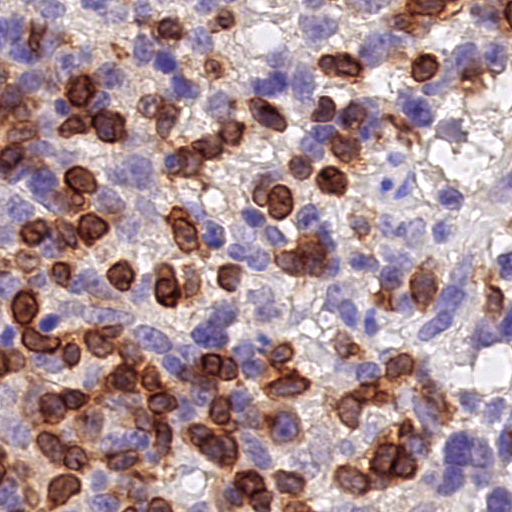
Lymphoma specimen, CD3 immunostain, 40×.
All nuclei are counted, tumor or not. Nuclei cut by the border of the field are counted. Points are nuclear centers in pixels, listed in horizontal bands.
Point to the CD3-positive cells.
(34, 40), (168, 28), (225, 18), (401, 21), (425, 7), (508, 13), (71, 126), (80, 90), (104, 126), (150, 103)
(166, 120), (213, 68), (266, 114), (324, 110), (327, 65), (346, 65), (360, 115), (424, 67), (9, 156), (20, 135)
(80, 179), (189, 161), (207, 146), (231, 132), (261, 190), (299, 167), (331, 181), (337, 142), (33, 231), (66, 231)
(77, 198), (91, 227), (185, 234), (279, 201), (23, 306), (26, 260), (61, 273), (121, 274), (166, 285), (192, 283)
(228, 275), (288, 262), (322, 265), (423, 285), (495, 301), (2, 363), (15, 360), (39, 341), (71, 353), (97, 343)
(111, 330), (124, 378), (129, 351), (150, 380), (210, 362), (228, 369), (282, 353), (399, 365), (48, 445), (51, 408)
(74, 399), (141, 419), (162, 402), (163, 437), (200, 431), (227, 406), (288, 386), (349, 411), (405, 428), (1, 470)
(31, 497), (62, 488), (75, 457), (121, 460), (129, 509), (159, 505), (220, 448), (232, 495), (248, 481), (261, 500)
(288, 481), (296, 507), (351, 479), (378, 480), (383, 457), (404, 464)
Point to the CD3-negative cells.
(2, 30), (15, 30), (20, 53), (49, 44), (54, 9), (93, 3), (142, 9), (143, 49), (163, 61), (199, 40)
(200, 8), (275, 58), (318, 26), (370, 4), (377, 46), (464, 52), (483, 15), (496, 58), (11, 95), (31, 80)
(61, 106), (101, 101), (107, 75), (179, 84), (217, 106), (269, 83), (301, 83), (418, 111), (432, 87), (42, 149)
(43, 179), (116, 175), (139, 169), (171, 161), (311, 149), (386, 183), (395, 157), (403, 187), (449, 130), (19, 207)
(49, 247), (109, 201), (194, 210), (212, 233), (235, 250), (252, 215), (273, 234), (307, 214), (326, 237), (358, 224)
(385, 225), (400, 229), (439, 231), (450, 197), (8, 285), (37, 280), (93, 284), (104, 314), (142, 286), (223, 315)
(258, 258), (260, 295), (267, 311), (332, 295), (347, 311), (356, 260), (371, 262), (390, 277), (404, 305), (449, 297)
(505, 264), (8, 335), (48, 362), (49, 322), (150, 338), (172, 364), (189, 354), (209, 335), (242, 350), (253, 366)
(367, 371), (370, 322), (422, 372), (435, 325), (484, 334), (507, 327), (112, 442), (136, 440), (184, 411), (199, 392)
(284, 427), (417, 446), (428, 414), (469, 400), (495, 407), (6, 489), (97, 480), (103, 503), (199, 507), (255, 451)
(450, 481), (456, 448), (478, 452), (499, 500)
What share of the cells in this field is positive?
45%: 86 of 190.